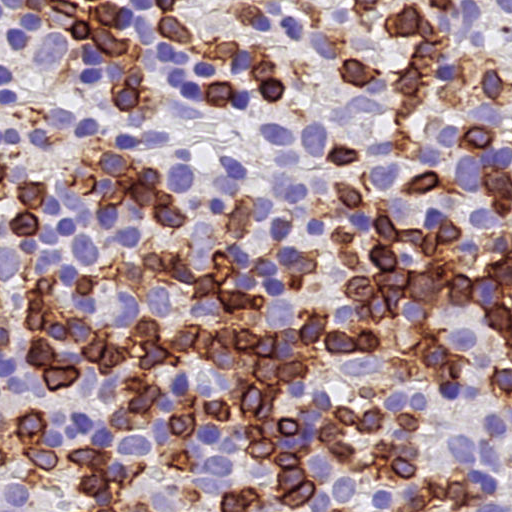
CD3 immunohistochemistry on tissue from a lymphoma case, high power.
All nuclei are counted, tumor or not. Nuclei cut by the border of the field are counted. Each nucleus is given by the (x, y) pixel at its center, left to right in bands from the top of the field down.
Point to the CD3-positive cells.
(34, 3), (62, 5), (79, 28), (106, 12), (108, 42), (164, 3), (172, 29), (226, 49), (365, 2), (403, 22)
(424, 50), (426, 30), (441, 3), (126, 99), (134, 79), (218, 91), (263, 69), (271, 89), (357, 72), (409, 81)
(491, 84), (102, 185), (113, 165), (148, 176), (342, 155), (423, 182), (478, 136), (498, 182), (24, 223), (31, 194)
(142, 194), (169, 216), (238, 218), (341, 235), (347, 194), (384, 227), (411, 236), (428, 243), (447, 231), (34, 300)
(44, 285), (83, 284), (134, 274), (152, 261), (182, 275), (203, 285), (221, 267), (239, 299), (301, 266), (348, 258)
(359, 287), (377, 307), (382, 257), (392, 277), (393, 296), (421, 285), (459, 288), (487, 292), (499, 317), (503, 269)
(3, 335), (34, 320), (40, 352), (57, 331), (59, 375), (78, 329), (94, 349), (148, 327), (152, 353), (181, 340)
(203, 338), (222, 358), (223, 336), (245, 338), (264, 345), (266, 370), (283, 350), (289, 334), (289, 370), (311, 331)
(338, 342), (367, 341), (434, 355), (456, 368), (504, 379), (30, 423), (145, 398), (175, 424), (213, 406), (251, 399)
(252, 431), (261, 447), (264, 410), (270, 428), (288, 426), (328, 431), (344, 414), (371, 420), (408, 422), (42, 457)
(82, 455), (94, 482), (103, 497), (118, 470), (180, 460), (230, 503), (248, 496), (287, 459), (290, 478), (300, 494)
(342, 450), (402, 466), (457, 494)
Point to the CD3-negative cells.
(12, 3), (15, 38), (30, 21), (52, 48), (90, 55), (123, 19), (141, 3), (143, 30), (163, 51), (180, 57)
(240, 62), (261, 23), (272, 7), (290, 27), (320, 45), (340, 14), (442, 23), (466, 18), (476, 38), (504, 4)
(4, 75), (6, 96), (61, 119), (89, 74), (115, 72), (135, 117), (175, 76), (185, 110), (190, 89), (203, 69)
(241, 99), (365, 103), (376, 86), (443, 72), (484, 114), (11, 135), (17, 173), (38, 136), (86, 128), (125, 140)
(154, 138), (179, 177), (183, 154), (225, 185), (231, 166), (275, 133), (286, 158), (313, 138), (318, 186), (378, 148)
(383, 176), (429, 156), (447, 135), (467, 173), (487, 155), (502, 157), (28, 245), (47, 234), (51, 206), (65, 226)
(67, 196), (84, 249), (106, 216), (127, 235), (134, 211), (200, 244), (216, 205), (238, 255), (261, 208), (279, 229)
(286, 255), (295, 192), (315, 226), (360, 220), (432, 217), (467, 246), (483, 219), (499, 245), (8, 263), (16, 300)
(47, 260), (67, 274), (83, 303), (125, 311), (158, 300), (204, 308), (244, 282), (265, 268), (272, 286), (279, 312)
(342, 313), (405, 258), (413, 311), (6, 366), (71, 356), (87, 381), (180, 383), (362, 365), (461, 338), (482, 359)
(15, 384), (34, 384), (52, 437), (57, 417), (70, 430), (82, 422), (102, 437), (108, 388), (119, 418), (134, 445)
(159, 430), (164, 403), (203, 390), (207, 433), (227, 445), (286, 442), (296, 388), (307, 434), (309, 415), (321, 399)
(366, 391), (395, 400), (400, 434), (418, 400), (449, 389), (471, 391), (494, 424), (15, 493), (159, 502), (194, 448)
(205, 483), (218, 465), (258, 470), (319, 467), (319, 503), (343, 488), (380, 499), (408, 491), (460, 448), (474, 475)
(487, 484), (489, 457), (491, 508)
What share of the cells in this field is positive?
44%: 113 of 256.